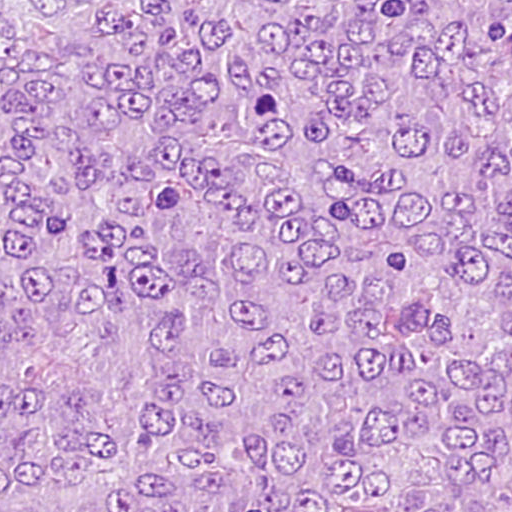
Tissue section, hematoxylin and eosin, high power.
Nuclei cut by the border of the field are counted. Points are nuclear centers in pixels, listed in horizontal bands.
The field holds 144 nuclei.
Nuclei:
(5, 28), (33, 61), (49, 5), (110, 19), (136, 43), (154, 6), (166, 36), (190, 57), (214, 33), (274, 37)
(319, 51), (349, 55), (360, 32), (393, 8), (399, 44), (418, 8), (420, 30), (425, 62), (452, 41), (495, 30)
(8, 75), (14, 100), (20, 125), (38, 87), (92, 75), (104, 112), (115, 71), (133, 103), (144, 76), (165, 117)
(186, 106), (205, 87), (239, 74), (265, 104), (269, 77), (304, 68), (339, 106), (340, 88), (360, 109), (373, 89)
(481, 98), (9, 166), (17, 191), (22, 146), (37, 131), (65, 135), (83, 156), (84, 177), (106, 159), (141, 171)
(168, 151), (193, 173), (212, 166), (267, 171), (273, 133), (315, 129), (339, 189), (343, 174), (388, 181), (410, 141)
(456, 143), (494, 163), (18, 244), (26, 215), (42, 203), (54, 224), (102, 240), (132, 206), (136, 232), (141, 254)
(167, 198), (225, 197), (248, 216), (282, 202), (290, 230), (316, 252), (325, 228), (339, 210), (357, 254), (366, 214)
(410, 209), (427, 243), (456, 227), (459, 202), (498, 242), (505, 207), (36, 283), (90, 299), (110, 275), (116, 301)
(150, 281), (185, 262), (248, 314), (249, 258), (292, 272), (339, 286), (363, 318), (376, 289), (396, 261), (413, 318)
(471, 264), (19, 334), (167, 331), (223, 357), (270, 350), (324, 323), (329, 366), (369, 363), (401, 359), (440, 329)
(465, 374), (4, 399), (29, 400), (76, 402), (100, 444), (156, 419), (170, 394), (193, 420), (216, 393), (280, 423)
(289, 386), (344, 444), (378, 427), (415, 425), (421, 392), (459, 437), (463, 413), (492, 392), (496, 442), (2, 480)
(27, 472), (75, 470), (121, 501), (154, 485), (190, 456), (208, 457), (210, 480), (256, 449), (288, 457), (309, 502)
(343, 475), (376, 483), (459, 469), (481, 464)